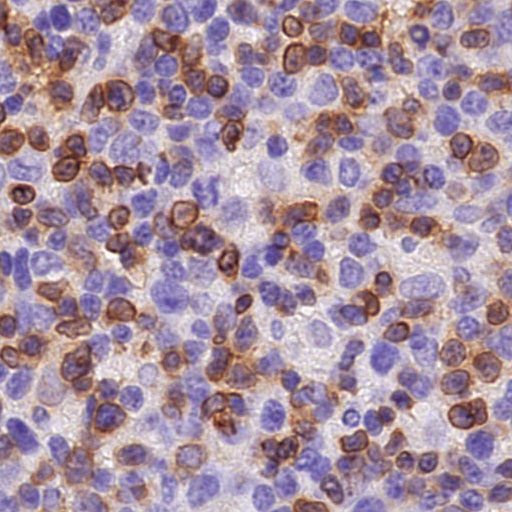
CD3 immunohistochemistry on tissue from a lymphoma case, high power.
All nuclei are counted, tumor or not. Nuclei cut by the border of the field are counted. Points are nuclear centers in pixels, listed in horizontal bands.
Positive:
(12, 33); (32, 39); (70, 54); (115, 9); (164, 39); (191, 54); (241, 10); (244, 52); (260, 58); (271, 42)
(291, 26); (293, 57); (307, 11); (316, 55); (318, 31); (348, 33); (371, 39); (398, 59); (418, 35); (475, 38)
(2, 113); (61, 90); (92, 104); (119, 95); (173, 111); (194, 81); (217, 85); (233, 111); (322, 121); (341, 124)
(352, 91); (397, 123); (411, 104); (452, 89); (461, 70); (495, 81); (10, 140); (37, 138); (65, 168); (76, 144)
(100, 173); (123, 174); (143, 172); (232, 134); (320, 144); (391, 173); (403, 187); (460, 144); (483, 157); (21, 216)
(22, 193); (51, 217); (85, 203); (117, 242); (119, 216); (162, 226); (183, 213); (201, 240); (280, 240); (298, 212)
(337, 209); (368, 217); (382, 197); (422, 225); (504, 238); (51, 289); (67, 307); (121, 309); (129, 256); (228, 259)
(242, 303); (286, 304); (300, 267); (305, 294); (369, 301); (383, 277); (416, 308); (497, 311); (7, 325); (9, 356)
(30, 345); (74, 328); (75, 362); (171, 358); (218, 363); (220, 328); (240, 377); (245, 333); (348, 381); (396, 331)
(453, 352); (455, 381); (487, 366); (4, 446); (83, 384); (107, 388); (109, 416); (212, 405); (224, 423); (288, 447)
(304, 429); (353, 442); (385, 413); (394, 442); (401, 399); (458, 416); (478, 410); (44, 470); (79, 466); (130, 454)
(190, 456); (309, 505); (332, 488); (350, 462); (404, 460); (428, 461); (448, 484); (500, 492); (504, 468)
Negative:
(41, 21); (54, 46); (60, 18); (88, 22); (144, 10); (144, 52); (174, 16); (190, 4); (205, 10); (217, 28)
(270, 24); (288, 4); (326, 6); (341, 58); (359, 11); (369, 59); (440, 15); (480, 13); (6, 78); (13, 103)
(110, 124); (143, 121); (144, 91); (163, 85); (166, 65); (176, 93); (198, 107); (240, 95); (252, 75); (281, 84)
(322, 90); (427, 89); (431, 66); (445, 119); (474, 102); (499, 121); (23, 170); (96, 139); (125, 148); (160, 172)
(177, 131); (181, 172); (204, 191); (212, 129); (276, 145); (316, 172); (349, 171); (350, 142); (408, 156); (433, 176)
(488, 180); (56, 240); (98, 230); (142, 202); (142, 234); (169, 248); (271, 255); (302, 231); (314, 250); (359, 243)
(408, 243); (415, 202); (458, 246); (467, 213); (492, 222); (509, 204); (5, 262); (21, 268); (22, 316); (42, 317)
(44, 262); (89, 304); (93, 281); (116, 285); (168, 296); (173, 270); (201, 272); (202, 304); (250, 266); (269, 292)
(350, 273); (353, 314); (422, 286); (461, 274); (468, 299); (505, 282); (19, 383); (100, 344); (120, 333); (147, 373)
(193, 350); (200, 329); (270, 363); (276, 329); (290, 380); (350, 353); (383, 357); (405, 376); (417, 338); (426, 353)
(467, 328); (502, 342); (21, 434); (38, 413); (131, 397); (197, 388); (236, 404); (272, 414); (311, 393); (324, 410)
(350, 417); (371, 422); (420, 386); (480, 444); (502, 409); (508, 390); (29, 493); (49, 498); (59, 448); (88, 502)
(102, 478); (201, 490); (262, 497); (286, 481); (312, 460); (368, 504); (393, 483); (469, 470); (471, 498)
48% of the counted nuclei are positive (119 of 248).